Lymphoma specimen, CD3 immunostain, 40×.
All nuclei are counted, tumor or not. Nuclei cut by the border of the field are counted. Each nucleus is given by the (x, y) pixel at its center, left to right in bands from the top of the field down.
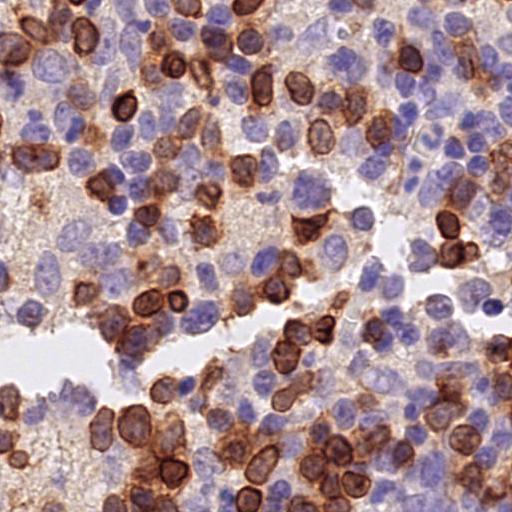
CD3-positive cells: 76 of 168 (45%)
Positive:
(12, 48) (33, 28) (84, 36) (173, 63) (188, 5) (214, 42) (244, 6) (250, 40) (408, 57) (126, 106)
(190, 122) (201, 72) (262, 85) (299, 87) (329, 100) (356, 103) (34, 159) (100, 186) (164, 180) (168, 146)
(210, 133) (244, 168) (318, 137) (378, 131) (147, 213) (204, 229) (207, 194) (307, 227) (447, 223) (452, 253)
(462, 194) (471, 251) (3, 276) (30, 314) (84, 293) (147, 301) (177, 300) (275, 288) (290, 262) (112, 320)
(134, 340) (151, 335) (165, 322) (285, 356) (297, 332) (324, 328) (374, 327) (497, 349) (4, 441) (9, 401)
(101, 429) (134, 424) (163, 390) (172, 435) (221, 420) (291, 391) (317, 434) (379, 435) (443, 414) (464, 438)
(505, 385) (18, 459) (114, 504) (142, 498) (165, 505) (173, 471) (237, 451) (249, 500) (262, 464) (301, 506)
(314, 466) (329, 484) (338, 505) (339, 450) (356, 483) (401, 452)
Negative:
(92, 5) (106, 43) (125, 8) (132, 46) (156, 6) (180, 27) (219, 15) (240, 63) (283, 32) (340, 5)
(342, 58) (383, 31) (419, 17) (442, 48) (456, 24) (488, 53) (49, 66) (62, 115) (82, 95) (148, 124)
(151, 73) (236, 86) (399, 126) (404, 83) (410, 110) (468, 120) (490, 123) (506, 110) (36, 133) (75, 128)
(81, 163) (115, 172) (123, 136) (135, 160) (138, 186) (188, 181) (254, 128) (268, 164) (283, 136) (311, 189)
(371, 166) (386, 148) (411, 183) (413, 164) (431, 189) (450, 172) (453, 147) (476, 140) (478, 165) (73, 234)
(98, 255) (116, 203) (136, 234) (168, 229) (335, 247) (362, 218) (422, 255) (496, 227) (46, 273) (114, 282)
(169, 276) (199, 317) (206, 277) (241, 298) (263, 259) (339, 299) (370, 275) (393, 284) (393, 315) (437, 306)
(473, 293) (494, 306) (261, 350) (264, 383) (385, 342) (409, 334) (440, 340) (451, 368) (36, 412) (66, 390)
(79, 392) (88, 406) (186, 385) (272, 423) (345, 411) (372, 418) (415, 435) (479, 418) (207, 462) (278, 493)
(432, 469) (485, 457)